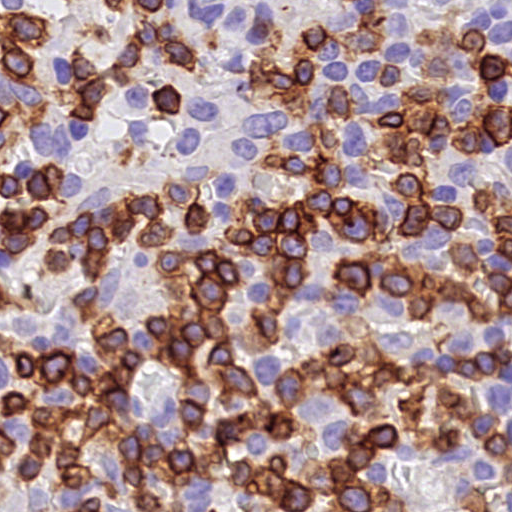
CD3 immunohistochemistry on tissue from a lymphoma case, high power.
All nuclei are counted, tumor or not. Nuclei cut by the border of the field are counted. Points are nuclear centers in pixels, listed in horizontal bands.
Positive:
(17, 62) (24, 26) (112, 2) (129, 54) (147, 32) (151, 3) (165, 30) (178, 51) (314, 37) (365, 38)
(472, 42) (2, 114) (82, 67) (82, 112) (94, 90) (167, 98) (280, 80) (303, 70) (339, 99) (389, 75)
(391, 119) (420, 93) (421, 122) (441, 121) (492, 67) (498, 124) (1, 137) (7, 186) (38, 187) (52, 178)
(274, 160) (295, 165) (328, 137) (331, 176) (396, 147) (408, 183) (413, 152) (436, 142) (467, 139) (14, 220)
(15, 242) (37, 218) (59, 235) (80, 224) (97, 238) (105, 215) (122, 229) (144, 206) (153, 235) (196, 217)
(238, 235) (262, 244) (266, 220) (290, 220) (293, 247) (319, 201) (342, 205) (356, 227) (414, 219) (446, 215)
(462, 255) (481, 200) (504, 223) (507, 247) (57, 260) (85, 296) (92, 262) (170, 261) (206, 261) (209, 294)
(227, 271) (275, 268) (293, 275) (355, 275) (396, 284) (418, 308) (428, 281) (455, 291) (478, 308) (498, 283)
(508, 300) (25, 365) (54, 365) (106, 383) (111, 338) (130, 358) (156, 325) (179, 350) (193, 334) (214, 326)
(220, 356) (237, 379) (267, 323) (334, 376) (342, 354) (385, 376) (466, 369) (484, 361) (502, 354) (5, 445)
(13, 401) (40, 445) (44, 417) (81, 384) (96, 417) (119, 399) (129, 447) (190, 413) (198, 392) (226, 432)
(280, 425) (358, 397) (383, 434) (447, 439) (448, 396) (496, 445) (30, 468) (67, 455) (76, 476) (90, 505)
(133, 475) (149, 501) (152, 453) (180, 460) (242, 472) (251, 487) (266, 480) (278, 464) (295, 497) (322, 483)
(339, 473) (355, 499) (359, 455) (379, 494) (395, 506) (473, 501)
55% of the counted nuclei are positive (136 positive).